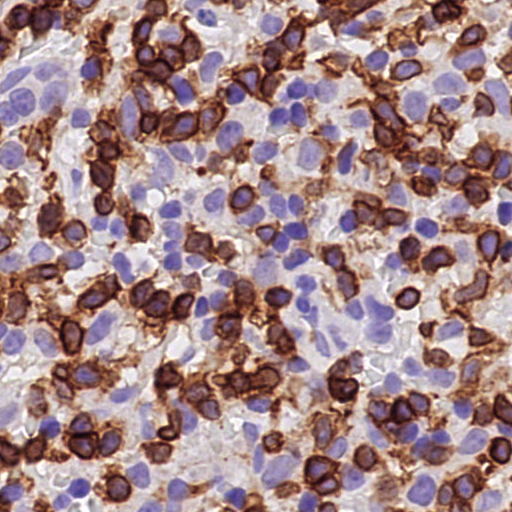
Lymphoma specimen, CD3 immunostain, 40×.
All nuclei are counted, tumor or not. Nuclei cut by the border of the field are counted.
About 48% of the roughly 250 nuclei counted are positive.